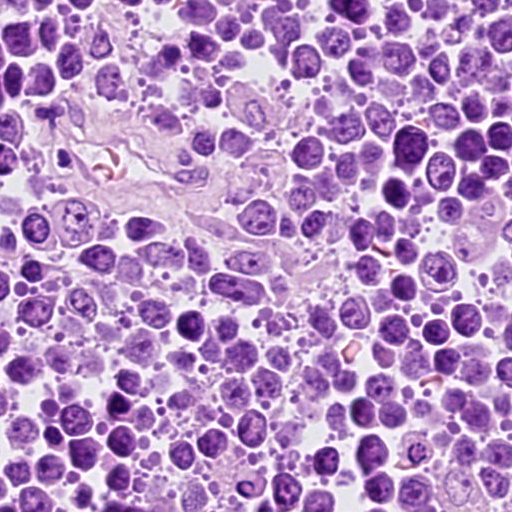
H&E section, 40×.
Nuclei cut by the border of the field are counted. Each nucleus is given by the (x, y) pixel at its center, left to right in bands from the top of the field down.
Nuclei:
(1, 57); (18, 37); (19, 4); (41, 4); (48, 33); (69, 20); (70, 59); (80, 3); (100, 45); (130, 1)
(132, 18); (161, 1); (169, 54); (198, 11); (202, 45); (225, 2); (227, 27); (232, 59); (246, 17); (252, 38)
(270, 17); (279, 52); (284, 5); (286, 29); (302, 3); (305, 62); (331, 17); (334, 41); (337, 5); (359, 10)
(359, 33); (362, 51); (376, 31); (396, 18); (397, 58); (415, 5); (428, 45); (435, 9); (456, 30); (474, 63)
(486, 5); (501, 34); (1, 97); (7, 126); (13, 78); (39, 79); (49, 113); (76, 115); (108, 81); (153, 68)
(165, 119); (210, 96); (221, 79); (254, 113); (323, 107); (346, 126); (359, 70); (379, 120); (392, 87); (423, 89)
(440, 69); (444, 114); (473, 108); (500, 108); (501, 82); (7, 159); (33, 158); (37, 185); (62, 157); (110, 172)
(112, 155); (191, 174); (204, 142); (235, 142); (308, 152); (325, 185); (345, 166); (365, 184); (369, 152); (410, 145)
(440, 170); (469, 146); (471, 186); (493, 166); (499, 135); (508, 189); (8, 239); (9, 206); (35, 227); (75, 219)
(108, 229); (140, 228); (163, 255); (217, 226); (257, 216); (287, 227); (301, 199); (314, 223); (336, 228); (361, 234)
(385, 226); (396, 192); (405, 250); (409, 226); (421, 193); (450, 209); (464, 250); (489, 207); (508, 231); (3, 285)
(20, 288); (31, 271); (36, 311); (82, 304); (99, 258); (104, 292); (130, 267); (136, 295); (153, 312); (196, 256)
(237, 288); (249, 262); (264, 312); (278, 284); (355, 312); (367, 268); (381, 300); (404, 287); (416, 318); (436, 308)
(438, 268); (465, 318); (483, 279); (495, 312); (502, 271); (3, 340); (21, 369); (58, 358); (71, 326); (90, 363)
(105, 331); (125, 321); (129, 381); (140, 346); (181, 357); (190, 324); (202, 368); (210, 349); (226, 329); (241, 355)
(266, 382); (278, 357); (282, 323); (315, 378); (322, 323); (330, 362); (343, 379); (351, 350); (382, 354); (393, 328)
(416, 366); (431, 381); (435, 331); (446, 360); (475, 370); (505, 370); (508, 336); (3, 403); (22, 429); (48, 406)
(52, 435); (64, 392); (75, 420); (101, 427); (118, 404); (121, 440); (143, 419); (161, 410); (180, 400); (208, 413)
(212, 442); (225, 419); (235, 393); (251, 429); (286, 434); (335, 415); (362, 411); (378, 386); (392, 414); (406, 391)
(419, 407); (452, 427); (454, 399); (476, 412); (502, 404); (1, 487); (6, 508); (18, 473); (33, 500); (50, 467)
(72, 476); (82, 452); (83, 494); (112, 507); (117, 476); (131, 509); (139, 485); (153, 457); (181, 454); (194, 499)
(245, 489); (264, 506); (286, 489); (319, 501); (325, 460); (371, 453); (379, 488); (413, 491); (417, 452); (459, 487)
(465, 451); (494, 482); (500, 456)
The field holds 223 nuclei.